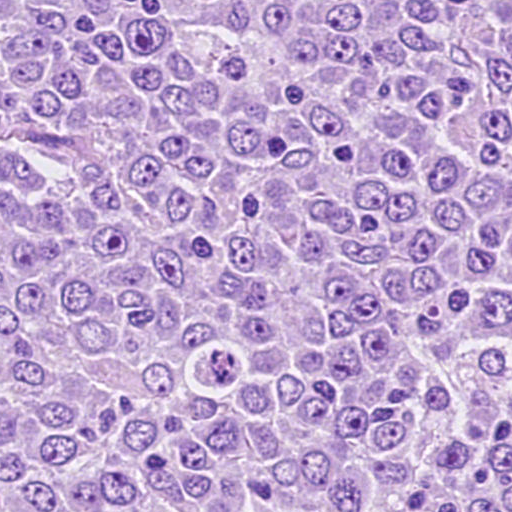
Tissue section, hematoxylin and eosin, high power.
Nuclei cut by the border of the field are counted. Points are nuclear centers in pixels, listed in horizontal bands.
The field holds 158 nuclei.
Nuclei:
(28, 43) (51, 21) (84, 24) (84, 52) (97, 5) (109, 45) (144, 36) (150, 5) (238, 17) (276, 17)
(302, 49) (342, 47) (343, 17) (365, 59) (390, 50) (412, 37) (420, 10) (456, 1) (459, 55) (7, 102)
(28, 71) (45, 103) (68, 83) (123, 105) (146, 78) (177, 99) (179, 66) (206, 92) (234, 68) (256, 111)
(293, 93) (325, 120) (383, 89) (409, 86) (428, 104) (460, 84) (496, 124) (500, 73) (21, 169) (92, 170)
(144, 170) (171, 146) (198, 165) (243, 137) (276, 146) (293, 129) (297, 158) (343, 152) (396, 162) (443, 174)
(481, 191) (489, 153) (8, 205) (24, 255) (49, 213) (50, 248) (105, 196) (108, 241) (179, 203) (201, 246)
(208, 212) (242, 252) (249, 204) (269, 255) (277, 193) (309, 245) (321, 209) (341, 219) (363, 252) (367, 223)
(370, 194) (400, 206) (421, 246) (449, 214) (489, 236) (29, 297) (75, 296) (126, 275) (130, 298) (140, 316)
(167, 313) (168, 265) (229, 283) (256, 296) (339, 289) (364, 307) (392, 319) (395, 285) (424, 279) (433, 311)
(458, 299) (478, 260) (496, 309) (8, 320) (22, 347) (28, 371) (92, 334) (130, 345) (157, 379) (196, 334)
(221, 363) (258, 328) (266, 359) (311, 361) (313, 330) (340, 323) (343, 360) (376, 343) (406, 374) (427, 324)
(441, 350) (492, 361) (54, 413) (87, 433) (106, 419) (124, 405) (139, 434) (173, 424) (202, 407) (223, 435)
(253, 399) (263, 438) (289, 388) (314, 407) (324, 388) (351, 422) (375, 389) (382, 412) (388, 434) (396, 394)
(407, 416) (437, 397) (474, 432) (480, 397) (502, 429) (10, 467) (39, 495) (57, 448) (85, 490) (117, 488)
(154, 461) (165, 483) (192, 454) (196, 485) (227, 486) (259, 488) (286, 471) (314, 466) (344, 495) (388, 471)
(416, 499) (447, 507) (453, 456) (479, 505) (480, 475) (501, 457) (504, 479) (507, 499)